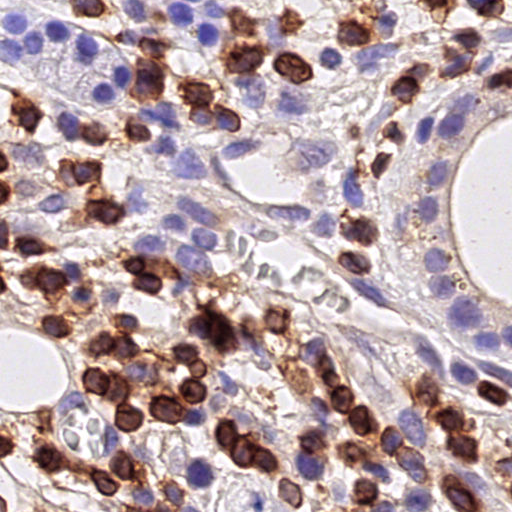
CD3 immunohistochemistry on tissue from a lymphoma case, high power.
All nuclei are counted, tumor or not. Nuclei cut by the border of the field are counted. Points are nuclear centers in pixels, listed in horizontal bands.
Positive:
(88, 6), (150, 46), (241, 22), (245, 59), (290, 21), (353, 34), (467, 38), (476, 2), (492, 8), (30, 117)
(148, 77), (197, 93), (226, 120), (293, 67), (405, 88), (418, 69), (456, 64), (2, 160), (2, 191), (65, 172)
(86, 172), (96, 134), (137, 132), (379, 163), (393, 133), (3, 233), (31, 246), (105, 210), (359, 231), (2, 284)
(50, 280), (81, 295), (134, 264), (147, 283), (354, 261), (56, 326), (95, 381), (102, 344), (126, 346), (128, 321)
(184, 353), (197, 327), (198, 368), (222, 333), (276, 320), (324, 364), (331, 377), (5, 444), (165, 409), (193, 389)
(224, 430), (312, 439), (359, 419), (390, 438), (426, 390), (450, 418), (463, 446), (491, 392), (2, 504), (46, 457)
(103, 482), (123, 465), (174, 492), (241, 451), (265, 459), (290, 492), (352, 450), (364, 489), (412, 462), (461, 497)
(505, 465)
CD3-positive cells: 71 (48% of all counted)